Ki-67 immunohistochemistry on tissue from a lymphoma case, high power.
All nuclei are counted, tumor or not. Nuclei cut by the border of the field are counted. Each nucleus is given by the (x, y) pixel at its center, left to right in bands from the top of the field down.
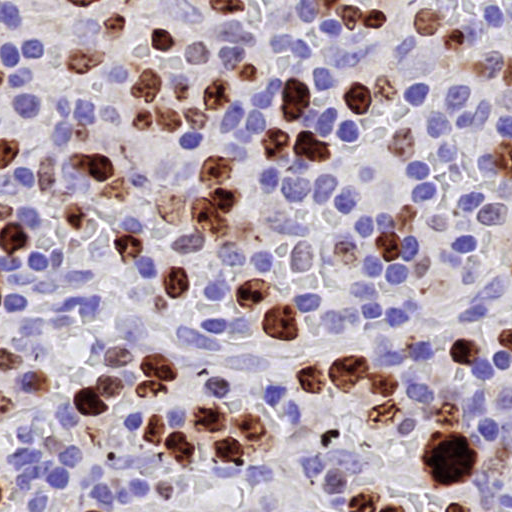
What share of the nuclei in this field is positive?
39% (81 positive).
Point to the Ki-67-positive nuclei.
(82, 2); (84, 60); (115, 23); (161, 40); (197, 53); (225, 6); (328, 3); (348, 14); (372, 18); (428, 21)
(452, 39); (1, 77); (142, 121); (147, 86); (166, 117); (181, 91); (196, 118); (216, 94); (248, 72); (294, 100)
(358, 98); (384, 88); (478, 68); (507, 72); (7, 151); (45, 173); (79, 131); (94, 165); (115, 189); (215, 170)
(274, 142); (310, 147); (402, 145); (504, 157); (5, 210); (12, 237); (75, 215); (127, 246); (170, 206); (187, 242)
(208, 217); (224, 198); (347, 252); (388, 244); (405, 218); (160, 302); (174, 281); (251, 292); (422, 267); (8, 360)
(117, 356); (158, 367); (280, 321); (310, 378); (347, 371); (382, 382); (464, 350); (505, 339); (5, 402); (40, 384)
(53, 444); (89, 402); (110, 384); (150, 388); (153, 429); (178, 447); (207, 418); (216, 386); (249, 423); (381, 414)
(406, 425); (447, 413); (164, 488); (227, 449); (334, 480); (362, 501); (391, 507); (450, 458); (454, 507); (493, 465)
(502, 452)